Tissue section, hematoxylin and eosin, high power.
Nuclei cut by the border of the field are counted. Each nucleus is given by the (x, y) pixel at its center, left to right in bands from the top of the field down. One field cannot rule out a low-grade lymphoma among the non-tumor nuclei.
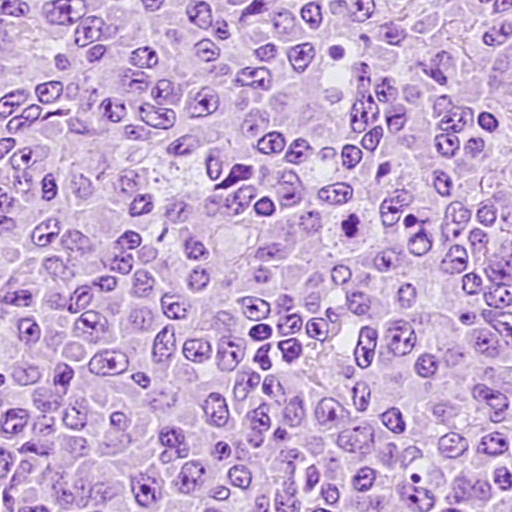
Tumor nuclei:
(64, 11), (92, 30), (143, 57), (199, 14), (206, 50), (265, 50), (282, 20), (300, 56), (311, 14), (11, 102)
(15, 123), (32, 113), (48, 91), (113, 108), (134, 81), (156, 116), (162, 92), (202, 103), (253, 77), (255, 122)
(362, 101), (386, 90), (395, 118), (452, 122), (5, 146), (22, 158), (22, 181), (81, 186), (130, 181), (183, 144)
(271, 143), (289, 187), (298, 151), (350, 155), (371, 138), (442, 183), (446, 144), (5, 201), (5, 223), (45, 231)
(75, 242), (128, 240), (141, 204), (177, 211), (194, 249), (212, 204), (240, 199), (270, 251), (310, 222), (337, 193)
(394, 206), (420, 243), (455, 220), (478, 239), (486, 212), (18, 297), (58, 266), (80, 298), (105, 282), (120, 263)
(141, 318), (142, 282), (175, 306), (197, 279), (253, 307), (283, 302), (340, 274), (357, 302), (385, 259), (406, 295)
(453, 260), (471, 283), (497, 295), (25, 372), (27, 330), (89, 326), (108, 362), (163, 343), (196, 350), (222, 322)
(229, 352), (245, 381), (288, 324), (365, 345), (399, 337), (425, 364), (485, 342), (499, 323), (15, 419), (38, 446)
(43, 424), (53, 389), (75, 414), (78, 446), (119, 420), (160, 398), (173, 439), (215, 408), (257, 425), (273, 389)
(292, 412), (330, 412), (356, 440), (361, 395), (393, 419), (451, 444), (491, 401), (493, 442), (5, 461), (61, 489)
(82, 491), (144, 488), (190, 477), (220, 450), (240, 475), (363, 478), (414, 496), (458, 490), (481, 489), (502, 478)
Non-tumor nuclei:
(13, 7), (61, 62), (94, 53), (152, 4), (173, 34), (221, 29), (235, 1), (257, 7), (335, 51), (336, 5)
(359, 9), (365, 43), (392, 33), (425, 22), (484, 0), (496, 34), (502, 5), (71, 90), (76, 125), (88, 97)
(220, 69), (241, 103), (333, 94), (433, 68), (442, 105), (487, 121), (48, 187), (136, 132), (214, 165), (235, 176)
(262, 173), (326, 152), (383, 169), (473, 146), (146, 253), (162, 233), (264, 205), (350, 226), (409, 220), (56, 301)
(261, 274), (312, 301), (314, 278), (331, 314), (467, 317), (2, 378), (53, 337), (73, 351), (140, 378), (260, 331)
(262, 356), (290, 348), (316, 328), (348, 370), (453, 355), (113, 444), (280, 433), (314, 445), (442, 412), (7, 499)
(19, 472), (33, 508), (102, 493), (166, 455), (210, 509), (219, 493), (241, 451), (261, 503), (288, 484), (311, 477)
(329, 493), (330, 460), (389, 455), (409, 455), (414, 477)
Diffuse large B-cell lymphoma (DLBCL).
120 of 195 nuclei (62%) belong to lymphoma cells.
The typical tumor nucleus covers about 1.9 times the area of a non-tumor nucleus.